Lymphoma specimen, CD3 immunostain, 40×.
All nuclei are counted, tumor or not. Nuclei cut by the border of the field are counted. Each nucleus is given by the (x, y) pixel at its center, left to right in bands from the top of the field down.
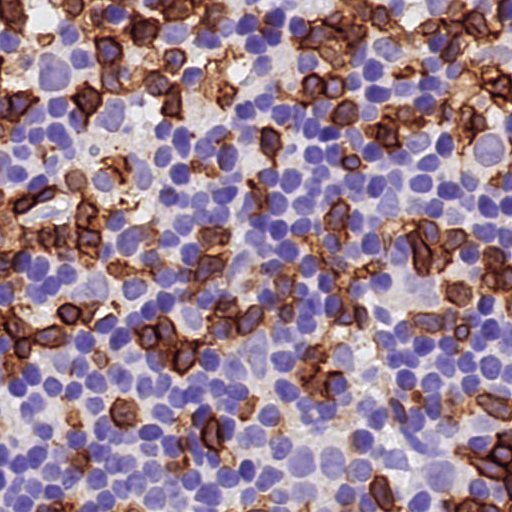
22% of the counted nuclei are positive (72 of 326).
Positive:
(10, 9) (45, 38) (73, 6) (107, 50) (143, 28) (174, 59) (178, 9) (317, 34) (334, 18) (379, 16)
(429, 27) (451, 48) (475, 24) (505, 9) (4, 104) (21, 102) (87, 99) (111, 79) (156, 84) (171, 102)
(311, 88) (334, 86) (345, 112) (405, 113) (478, 121) (498, 84) (74, 180) (269, 141) (351, 161) (391, 137)
(22, 203) (45, 194) (61, 233) (84, 213) (89, 236) (338, 215) (420, 253) (431, 232) (454, 240) (469, 252)
(3, 263) (21, 260) (68, 313) (207, 265) (250, 318) (284, 285) (287, 312) (344, 318) (361, 316) (458, 293)
(489, 280) (493, 258) (506, 279) (14, 326) (22, 347) (49, 335) (148, 336) (166, 329) (185, 356) (222, 329)
(312, 354) (428, 322) (460, 331) (124, 412) (212, 434) (495, 406) (381, 493) (468, 505) (488, 467) (490, 507)
(501, 454) (508, 484)
Negative:
(8, 41) (68, 34) (79, 58) (115, 14) (174, 32) (206, 38) (225, 25) (246, 24) (254, 44) (270, 34)
(275, 17) (297, 25) (306, 61) (359, 54) (387, 48) (395, 6) (431, 62) (435, 6) (436, 42) (483, 5)
(494, 53) (34, 115) (52, 71) (57, 106) (76, 119) (111, 115) (190, 76) (245, 109) (261, 65) (263, 101)
(280, 113) (297, 116) (310, 127) (321, 106) (352, 80) (368, 112) (373, 70) (377, 93) (403, 87) (424, 103)
(428, 82) (453, 69) (507, 123) (3, 164) (16, 173) (17, 133) (21, 151) (35, 134) (36, 182) (51, 163)
(57, 134) (68, 153) (93, 149) (103, 181) (139, 170) (162, 129) (162, 155) (178, 173) (181, 141) (204, 148)
(226, 156) (230, 177) (247, 134) (268, 176) (290, 180) (312, 186) (313, 154) (320, 172) (328, 133) (332, 154)
(354, 137) (354, 180) (371, 151) (375, 185) (395, 177) (399, 156) (417, 141) (421, 183) (428, 162) (444, 144)
(448, 189) (468, 181) (488, 149) (506, 181) (105, 251) (115, 220) (130, 240) (168, 196) (168, 238) (182, 199)
(183, 223) (188, 252) (198, 199) (201, 216) (219, 214) (224, 194) (245, 208) (254, 238) (277, 202) (277, 229)
(287, 250) (300, 226) (304, 205) (330, 192) (331, 242) (355, 221) (370, 243) (388, 203) (401, 246) (433, 208)
(467, 201) (484, 231) (486, 205) (504, 236) (506, 205) (6, 293) (35, 292) (38, 269) (51, 285) (66, 273)
(81, 293) (98, 284) (133, 288) (149, 257) (149, 309) (165, 277) (165, 300) (191, 317) (205, 298) (236, 266)
(268, 298) (271, 267) (301, 288) (307, 264) (310, 303) (324, 282) (332, 304) (358, 290) (381, 282) (382, 315)
(471, 316) (485, 303) (3, 343) (31, 372) (79, 366) (84, 341) (96, 381) (105, 324) (118, 338) (119, 376)
(132, 320) (156, 359) (197, 377) (209, 359) (233, 368) (254, 351) (282, 361) (305, 323) (344, 357) (384, 338)
(393, 358) (403, 331) (404, 378) (410, 358) (423, 345) (430, 381) (445, 365) (447, 345) (466, 362) (469, 383)
(476, 341) (489, 328) (489, 366) (507, 372) (17, 386) (26, 412) (36, 401) (44, 431) (51, 386) (72, 390)
(76, 438) (95, 405) (100, 427) (114, 436) (144, 384) (149, 431) (161, 384) (161, 413) (170, 445) (175, 396)
(194, 447) (195, 393) (201, 414) (216, 386) (228, 427) (231, 406) (237, 390) (256, 434) (269, 415) (279, 446)
(285, 390) (305, 403) (327, 408) (337, 385) (361, 440) (366, 403) (378, 417) (398, 409) (412, 439) (416, 418)
(432, 405) (447, 426) (480, 442) (1, 479) (2, 454) (12, 489) (18, 463) (22, 503) (32, 487) (35, 456)
(51, 471) (53, 491) (70, 476) (88, 507) (96, 478) (98, 451) (105, 500) (113, 463) (119, 488) (128, 462)
(137, 482) (148, 448) (152, 470) (154, 497) (170, 487) (190, 479) (207, 494) (212, 459) (226, 476) (246, 469)
(247, 496) (267, 478) (278, 495) (300, 461) (304, 490) (331, 462) (344, 494) (359, 469) (366, 504) (376, 451)
(395, 460) (418, 501) (439, 475) (478, 487)